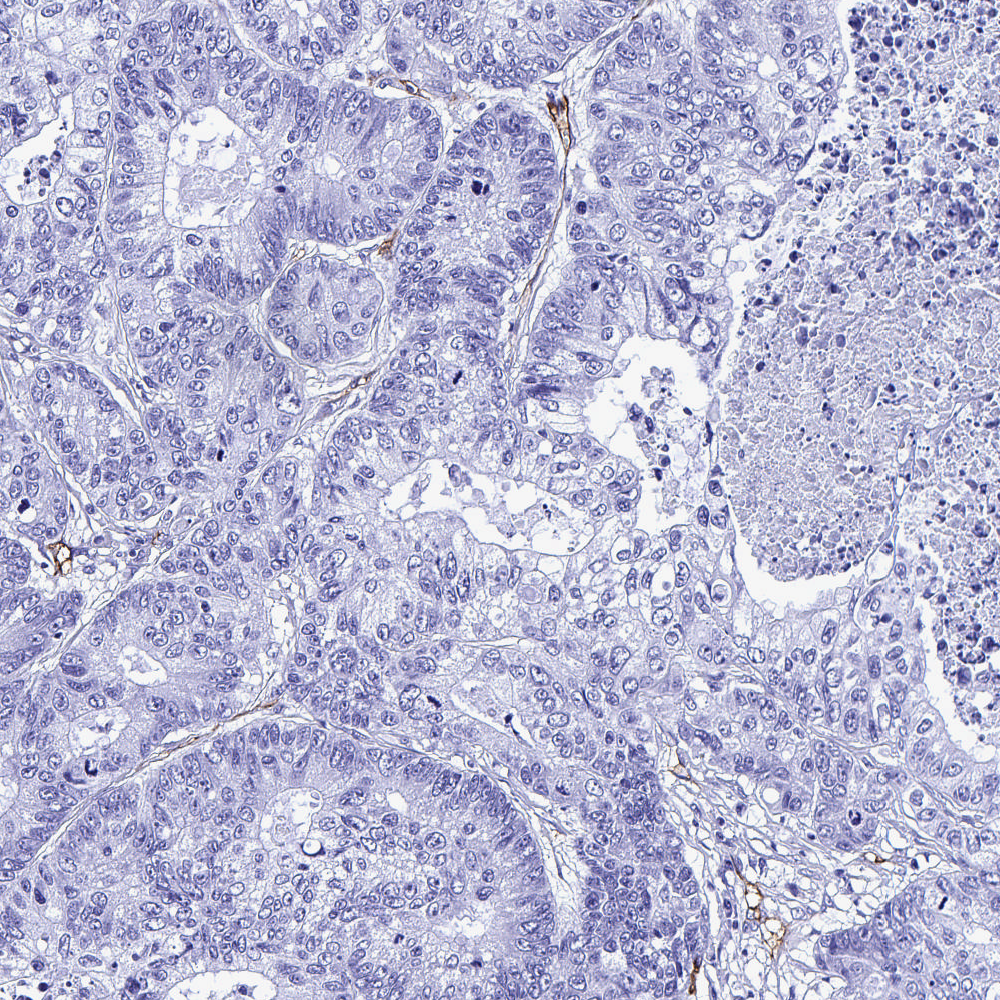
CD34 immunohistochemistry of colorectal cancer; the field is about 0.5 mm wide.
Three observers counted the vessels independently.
The field holds about 6 CD34-positive vessels, or roughly 20 per mm². The observers' counts ran from 4 to 11.